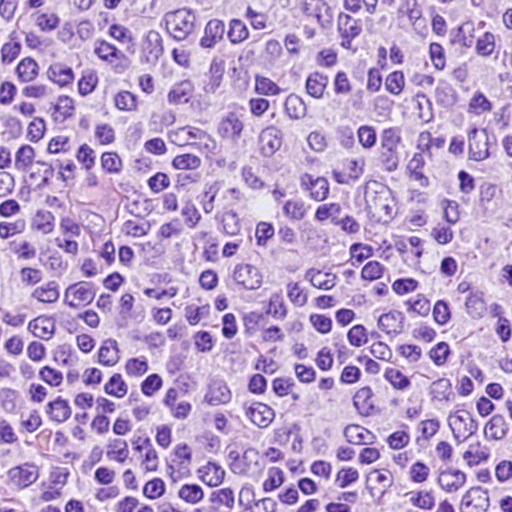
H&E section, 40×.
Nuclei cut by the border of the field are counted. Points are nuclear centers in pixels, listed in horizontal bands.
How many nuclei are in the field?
The field holds 296 nuclei.
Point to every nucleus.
(7, 8) (10, 50) (31, 40) (35, 3) (47, 21) (65, 32) (83, 3) (84, 29) (104, 19) (107, 50)
(110, 2) (120, 33) (152, 44) (179, 22) (180, 56) (212, 33) (237, 30) (255, 17) (273, 47) (292, 42)
(318, 11) (326, 57) (347, 28) (352, 5) (369, 4) (381, 56) (395, 54) (411, 17) (436, 55) (438, 24)
(467, 32) (475, 2) (485, 42) (507, 18) (7, 91) (13, 126) (26, 69) (26, 107) (35, 89) (60, 73)
(62, 108) (87, 81) (125, 100) (146, 82) (168, 117) (181, 92) (200, 101) (214, 74) (229, 125) (239, 78)
(258, 105) (265, 85) (294, 105) (316, 83) (341, 82) (373, 78) (383, 104) (395, 81) (421, 78) (424, 106)
(445, 94) (460, 71) (478, 103) (502, 116) (4, 156) (5, 183) (33, 168) (36, 129) (57, 144) (64, 169)
(85, 156) (104, 133) (110, 161) (133, 135) (143, 163) (155, 145) (158, 181) (186, 161) (186, 177) (193, 137)
(251, 178) (269, 140) (305, 180) (316, 140) (319, 189) (337, 175) (345, 136) (353, 166) (366, 134) (389, 160)
(390, 137) (416, 162) (424, 141) (456, 144) (464, 180) (477, 143) (487, 191) (507, 143) (9, 207) (10, 228)
(23, 194) (23, 249) (43, 221) (52, 201) (70, 225) (70, 246) (92, 220) (108, 251) (124, 253) (135, 227)
(138, 205) (170, 201) (171, 226) (189, 214) (210, 195) (211, 249) (229, 248) (231, 222) (233, 192) (263, 232)
(278, 193) (286, 233) (296, 207) (326, 210) (349, 223) (359, 252) (379, 201) (384, 249) (401, 245) (413, 240)
(418, 217) (441, 232) (451, 212) (14, 318) (30, 275) (46, 293) (50, 259) (79, 293) (88, 267) (90, 318)
(104, 301) (112, 280) (126, 301) (161, 292) (161, 314) (195, 312) (208, 279) (221, 301) (247, 275) (276, 305)
(296, 293) (323, 279) (325, 301) (343, 316) (347, 273) (358, 300) (372, 269) (379, 288) (404, 285) (419, 304)
(440, 311) (448, 266) (462, 286) (475, 305) (495, 309) (507, 273) (5, 368) (14, 344) (26, 369) (35, 350)
(42, 326) (50, 375) (64, 354) (67, 321) (72, 375) (85, 342) (92, 375) (108, 352) (136, 365) (151, 383)
(154, 338) (175, 330) (175, 362) (184, 382) (203, 340) (229, 325) (253, 321) (265, 365) (273, 333) (296, 325)
(299, 350) (305, 373) (320, 322) (323, 358) (325, 382) (350, 373) (357, 334) (371, 365) (380, 349) (390, 321)
(396, 378) (409, 351) (426, 332) (439, 352) (475, 371) (503, 328) (505, 364) (6, 431) (10, 400) (32, 420)
(37, 392) (43, 438) (58, 409) (60, 437) (77, 432) (81, 417) (83, 400) (100, 423) (104, 404) (115, 385)
(120, 425) (140, 411) (163, 436) (170, 396) (181, 409) (209, 441) (217, 393) (219, 420) (257, 384) (260, 413)
(282, 385) (282, 435) (296, 426) (297, 443) (319, 444) (357, 435) (363, 400) (398, 439) (414, 412) (427, 428)
(441, 388) (460, 424) (464, 386) (483, 406) (494, 390) (495, 427) (509, 406) (11, 505) (23, 473) (50, 495)
(50, 508) (56, 478) (71, 455) (73, 505) (93, 457) (103, 474) (107, 492) (117, 449) (127, 504) (129, 479)
(145, 508) (146, 451) (153, 488) (166, 508) (180, 455) (190, 493) (210, 474) (223, 497) (234, 455) (245, 495)
(250, 455) (263, 506) (273, 454) (273, 478) (288, 495) (295, 466) (306, 485) (308, 505) (321, 468) (336, 506)
(344, 452) (346, 476) (348, 496) (368, 454) (378, 481) (401, 458) (418, 471) (422, 498) (443, 450) (445, 507)
(451, 479) (474, 500) (475, 454) (483, 475) (503, 470) (506, 503)